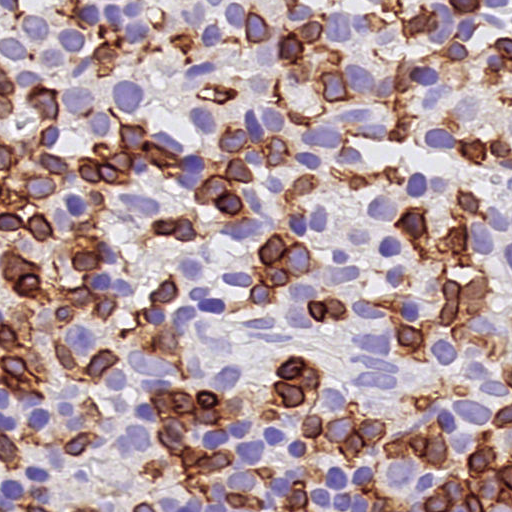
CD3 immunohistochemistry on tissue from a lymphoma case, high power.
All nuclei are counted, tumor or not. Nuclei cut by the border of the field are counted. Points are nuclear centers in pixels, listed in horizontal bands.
CD3-positive cells: 87 of 211 (41%)
Positive:
(104, 55) (255, 27) (290, 47) (311, 31) (421, 22) (456, 51) (465, 4) (504, 47) (4, 82) (4, 106)
(44, 101) (333, 86) (4, 157) (40, 186) (49, 136) (52, 163) (88, 173) (107, 173) (120, 161) (131, 135)
(210, 189) (233, 141) (238, 171) (276, 150) (303, 185) (474, 150) (500, 148) (9, 221) (39, 226) (106, 252)
(164, 227) (185, 229) (229, 203) (272, 249) (413, 224) (453, 240) (468, 202) (18, 266) (27, 283) (61, 313)
(80, 295) (85, 260) (105, 308) (154, 316) (164, 291) (259, 293) (277, 276) (298, 257) (316, 309) (335, 307)
(450, 302) (6, 333) (12, 365) (64, 356) (100, 362) (290, 367) (309, 379) (410, 336) (507, 376) (76, 444)
(170, 432) (183, 402) (205, 398) (206, 415) (289, 394) (311, 426) (338, 429) (351, 445) (371, 429) (418, 445)
(503, 416) (6, 448) (36, 509) (143, 507) (191, 455) (213, 461) (235, 500) (264, 471) (297, 498) (395, 449)
(435, 503) (436, 450) (452, 491) (459, 507) (474, 503) (481, 458) (507, 475)
Negative:
(6, 4) (12, 48) (34, 27) (52, 56) (70, 39) (89, 14) (112, 14) (132, 8) (135, 30) (193, 14)
(211, 35) (214, 1) (235, 15) (299, 13) (337, 27) (361, 24) (441, 24) (465, 28) (493, 61) (494, 21)
(495, 2) (26, 77) (77, 98) (81, 66) (99, 123) (127, 95) (199, 69) (203, 119) (252, 125) (272, 119)
(354, 115) (358, 78) (384, 87) (423, 75) (430, 99) (138, 167) (167, 141) (188, 180) (192, 163) (252, 158)
(273, 184) (307, 159) (322, 135) (347, 155) (372, 131) (415, 184) (438, 138) (61, 220) (75, 204) (140, 203)
(241, 227) (250, 198) (298, 224) (317, 219) (359, 236) (382, 208) (389, 246) (480, 238) (497, 219) (508, 255)
(101, 281) (122, 288) (186, 313) (191, 268) (197, 293) (211, 305) (237, 279) (297, 317) (302, 292) (339, 256)
(339, 275) (367, 310) (395, 274) (409, 310) (79, 339) (114, 379) (150, 363) (226, 377) (260, 322) (268, 336)
(373, 343) (375, 363) (376, 380) (443, 351) (476, 370) (480, 324) (3, 398) (6, 423) (29, 402) (38, 419)
(65, 408) (74, 423) (124, 446) (137, 436) (146, 411) (155, 386) (215, 438) (239, 428) (273, 434) (332, 398)
(446, 421) (460, 442) (472, 411) (494, 388) (5, 503) (11, 488) (35, 473) (169, 504) (192, 505) (214, 508)
(217, 489) (241, 481) (250, 451) (280, 485) (297, 448) (320, 496) (336, 478) (341, 501) (358, 503) (361, 475)
(402, 472) (424, 481) (488, 489) (499, 507)